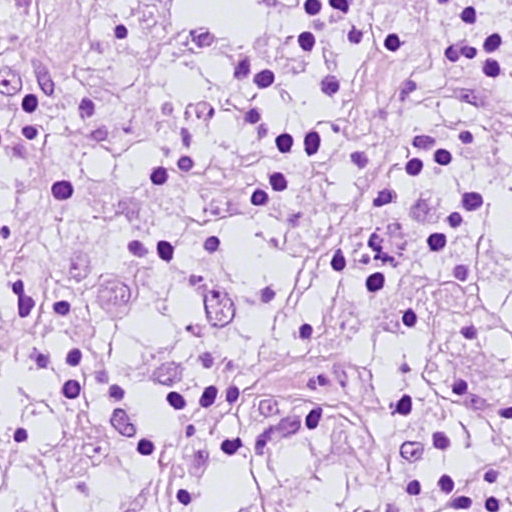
H&E section, 40×.
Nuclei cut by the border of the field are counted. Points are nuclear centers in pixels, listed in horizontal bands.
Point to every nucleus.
(22, 5); (121, 31); (201, 36); (288, 2); (306, 40); (313, 5); (340, 4); (354, 35); (391, 41); (442, 1)
(455, 49); (468, 14); (468, 51); (492, 42); (9, 80); (29, 102); (43, 76); (86, 107); (166, 107); (204, 109)
(242, 66); (251, 115); (263, 77); (329, 84); (407, 88); (470, 95); (490, 67); (28, 131); (62, 189); (100, 132)
(159, 174); (184, 162); (185, 136); (261, 131); (277, 181); (284, 142); (311, 141); (359, 158); (413, 166); (423, 141)
(442, 156); (465, 136); (4, 231); (129, 207); (136, 247); (164, 250); (211, 243); (259, 197); (382, 197); (388, 242)
(419, 211); (436, 241); (454, 219); (471, 200); (22, 299); (61, 307); (79, 265); (113, 293); (194, 278); (218, 307)
(266, 294); (338, 260); (374, 281); (409, 317); (461, 272); (39, 357); (73, 356); (101, 376); (167, 372); (196, 328)
(206, 359); (305, 330); (311, 382); (322, 378); (339, 373); (404, 367); (468, 331); (20, 434); (71, 388); (116, 393)
(121, 422); (144, 446); (174, 399); (189, 430); (208, 396); (230, 445); (232, 393); (262, 440); (268, 407); (289, 425)
(313, 417); (404, 404); (440, 440); (459, 386); (475, 401); (505, 412); (96, 451); (183, 496); (200, 458); (412, 450)
(413, 486); (446, 483); (461, 502); (490, 475); (491, 504)
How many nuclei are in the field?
The field holds 105 nuclei.